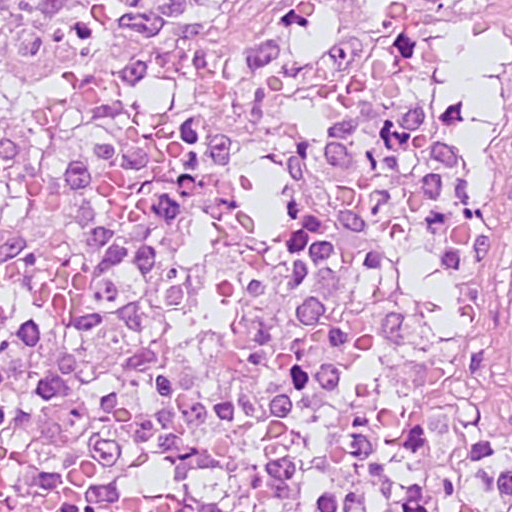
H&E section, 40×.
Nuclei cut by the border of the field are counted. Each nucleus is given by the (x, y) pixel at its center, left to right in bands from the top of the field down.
Nuclei:
(35, 45) (49, 6) (57, 35) (81, 29) (99, 13) (141, 22) (172, 7) (172, 59) (191, 30) (200, 59)
(261, 53) (293, 18) (305, 7) (345, 52) (385, 24) (395, 10) (402, 63) (403, 43) (479, 27) (40, 116)
(70, 78) (90, 95) (104, 111) (133, 72) (158, 119) (219, 88) (257, 102) (273, 82) (293, 70) (326, 90)
(344, 127) (345, 100) (355, 85) (411, 118) (452, 112) (7, 148) (32, 186) (77, 174) (103, 149) (104, 189)
(116, 176) (131, 133) (134, 158) (154, 150) (163, 133) (173, 148) (185, 183) (187, 131) (189, 160) (218, 149)
(245, 183) (294, 167) (301, 148) (337, 154) (362, 182) (385, 132) (388, 160) (401, 136) (419, 140) (430, 184)
(442, 153) (461, 190) (11, 248) (52, 200) (84, 215) (98, 236) (116, 208) (133, 215) (142, 204) (165, 206)
(244, 221) (291, 208) (296, 240) (310, 222) (319, 249) (344, 194) (346, 255) (350, 219) (380, 200) (384, 224)
(395, 230) (413, 201) (437, 220) (460, 233) (481, 246) (9, 270) (44, 291) (58, 302) (62, 274) (73, 303)
(79, 281) (106, 291) (110, 258) (130, 314) (144, 258) (170, 273) (174, 294) (223, 287) (253, 286) (255, 260)
(296, 274) (309, 310) (372, 259) (430, 306) (450, 258) (468, 311) (29, 332) (66, 362) (86, 321) (141, 357)
(231, 360) (257, 356) (261, 334) (283, 359) (297, 376) (298, 347) (316, 333) (327, 377) (337, 336) (349, 359)
(355, 324) (364, 341) (393, 327) (433, 374) (475, 360) (1, 415) (21, 417) (51, 387) (107, 401) (120, 414)
(142, 428) (162, 385) (164, 416) (171, 442) (181, 400) (194, 413) (220, 447) (224, 410) (245, 405) (274, 429)
(280, 405) (343, 420) (360, 420) (361, 389) (361, 446) (387, 417) (414, 438) (2, 452) (18, 456) (48, 479)
(68, 507) (71, 494) (87, 467) (101, 493) (103, 450) (131, 503) (139, 459) (277, 489) (280, 468) (327, 502)
(337, 454) (348, 500) (375, 469) (386, 487) (412, 508) (413, 492) (447, 485) (465, 508) (480, 449) (505, 482)
The field holds 170 nuclei.